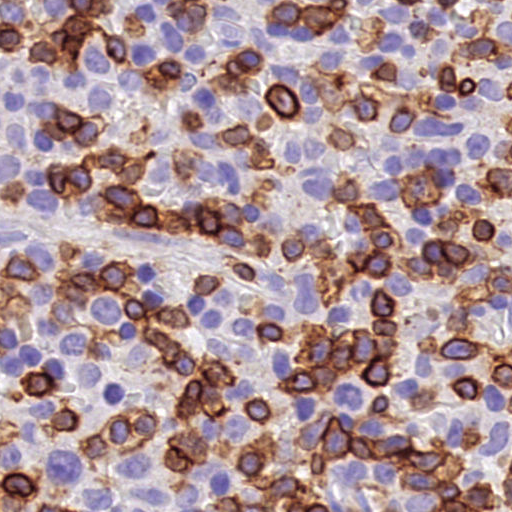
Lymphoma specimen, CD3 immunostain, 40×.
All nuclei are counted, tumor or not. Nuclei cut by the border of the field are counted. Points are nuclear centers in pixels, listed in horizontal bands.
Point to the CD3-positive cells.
(9, 38); (41, 52); (59, 38); (81, 4); (116, 47); (248, 59); (287, 12); (318, 17); (417, 28); (446, 1)
(481, 46); (68, 120); (171, 70); (233, 68); (282, 100); (330, 95); (364, 108); (386, 72); (447, 79); (465, 86)
(56, 177); (79, 178); (87, 133); (112, 160); (129, 173); (236, 135); (340, 138); (426, 187); (501, 179); (119, 196)
(145, 216); (208, 220); (232, 214); (233, 238); (292, 248); (321, 250); (346, 192); (371, 216); (382, 240); (431, 252)
(454, 251); (482, 229); (19, 269); (84, 281); (113, 277); (134, 309); (173, 317); (204, 285); (242, 270); (377, 264)
(381, 305); (418, 265); (444, 270); (163, 344); (184, 365); (217, 374); (270, 332); (313, 379); (320, 350); (341, 358)
(363, 348); (376, 373); (384, 328); (385, 347); (459, 348); (503, 374); (36, 384); (64, 420); (96, 445); (119, 432)
(144, 424); (189, 446); (193, 389); (212, 408); (257, 409); (313, 431); (335, 438); (380, 403); (389, 443); (465, 388)
(17, 484); (174, 460); (227, 505); (251, 464); (251, 508); (282, 486); (297, 508); (316, 463); (318, 508); (359, 448)
(429, 461); (447, 490); (454, 507); (477, 498)
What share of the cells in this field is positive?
44% (94 positive).